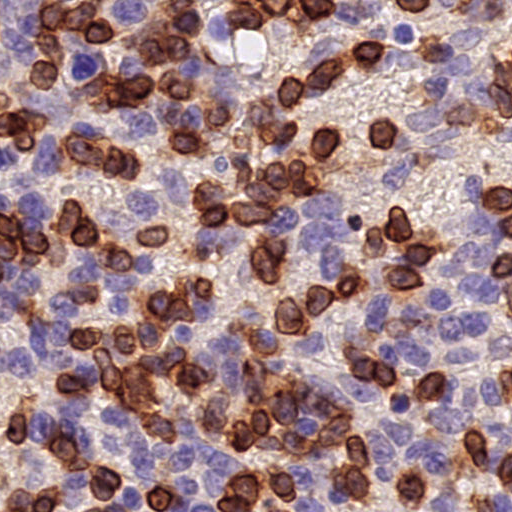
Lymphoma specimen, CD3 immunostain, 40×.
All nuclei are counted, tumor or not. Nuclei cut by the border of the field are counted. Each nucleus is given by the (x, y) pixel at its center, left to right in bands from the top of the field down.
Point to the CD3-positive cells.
(49, 43), (51, 15), (79, 15), (98, 31), (150, 51), (182, 55), (188, 23), (234, 21), (275, 6), (317, 8)
(368, 52), (412, 4), (437, 52), (3, 100), (11, 123), (43, 74), (137, 86), (178, 89), (219, 117), (289, 90)
(325, 73), (461, 116), (500, 98), (84, 150), (113, 161), (131, 166), (184, 142), (241, 170), (276, 175), (287, 132)
(297, 169), (303, 189), (324, 141), (381, 133), (7, 250), (9, 227), (35, 243), (68, 216), (85, 231), (152, 235)
(205, 194), (215, 214), (250, 213), (258, 192), (276, 248), (354, 221), (374, 237), (397, 225), (419, 253), (497, 198)
(506, 225), (84, 294), (114, 258), (158, 302), (177, 313), (203, 288), (263, 265), (287, 316), (318, 299), (346, 285)
(404, 278), (502, 265), (75, 379), (81, 339), (107, 369), (123, 339), (147, 335), (152, 363), (175, 353), (190, 375)
(262, 341), (362, 368), (383, 374), (400, 326), (505, 383), (16, 429), (162, 427), (216, 410), (241, 435), (260, 422)
(284, 408), (293, 439), (334, 431), (398, 401), (431, 386), (475, 446), (18, 500), (44, 503), (64, 448), (104, 483)
(158, 498), (231, 504), (246, 487), (281, 484), (339, 481), (356, 483), (357, 450), (410, 486), (505, 469)
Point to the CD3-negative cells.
(14, 40), (31, 23), (129, 11), (403, 33), (465, 38), (83, 66), (128, 66), (142, 124), (169, 111), (192, 117)
(425, 118), (436, 86), (459, 64), (477, 92), (4, 159), (46, 155), (83, 128), (174, 186), (220, 162), (399, 171)
(440, 136), (445, 151), (473, 187), (4, 203), (30, 224), (33, 206), (142, 205), (282, 220), (315, 236), (323, 205)
(465, 252), (478, 222), (7, 304), (10, 271), (27, 282), (61, 319), (83, 274), (118, 305), (119, 282), (143, 264)
(330, 262), (376, 312), (439, 299), (479, 287), (20, 362), (37, 340), (61, 358), (183, 334), (224, 344), (229, 372)
(276, 364), (309, 344), (388, 355), (412, 351), (450, 327), (460, 355), (474, 321), (500, 347), (40, 425), (65, 427)
(73, 407), (109, 442), (113, 416), (306, 426), (357, 388), (379, 446), (397, 432), (446, 419), (469, 398), (489, 390)
(76, 482), (132, 498), (139, 450), (180, 458), (186, 483), (201, 508), (212, 483), (224, 464), (302, 474), (308, 504)
(336, 496), (381, 474), (417, 448), (436, 462), (502, 502)
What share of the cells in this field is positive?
54%: 99 of 184.